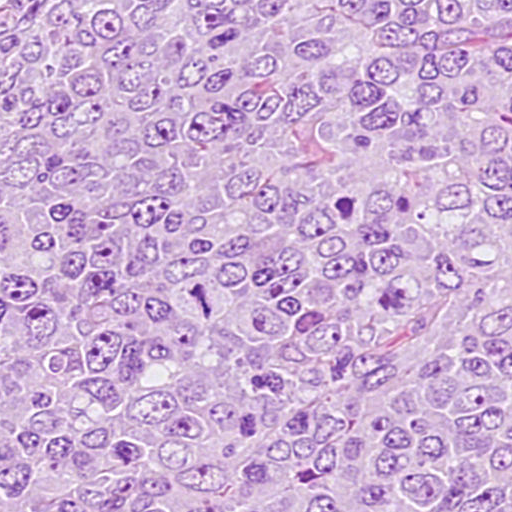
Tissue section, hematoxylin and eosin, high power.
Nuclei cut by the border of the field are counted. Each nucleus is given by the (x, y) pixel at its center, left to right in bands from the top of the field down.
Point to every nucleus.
(3, 27); (8, 42); (27, 17); (30, 50); (60, 12); (69, 61); (86, 38); (107, 23); (118, 50); (142, 17)
(147, 46); (157, 3); (175, 48); (193, 2); (211, 18); (215, 2); (223, 37); (240, 1); (270, 6); (312, 49)
(325, 23); (348, 2); (381, 9); (395, 35); (408, 15); (409, 1); (429, 39); (448, 10); (453, 61); (455, 35)
(484, 3); (503, 57); (505, 3); (9, 101); (10, 76); (26, 95); (32, 114); (59, 102); (77, 117); (86, 84)
(117, 127); (133, 74); (145, 97); (175, 103); (191, 73); (204, 126); (217, 79); (229, 112); (247, 100); (260, 65)
(268, 107); (299, 102); (364, 93); (379, 117); (383, 71); (411, 117); (428, 66); (429, 92); (469, 95); (7, 147)
(20, 173); (32, 145); (42, 176); (52, 161); (63, 176); (92, 170); (150, 135); (166, 128); (170, 181); (244, 182)
(325, 130); (361, 139); (428, 151); (467, 148); (494, 139); (495, 173); (2, 233); (42, 240); (60, 211); (76, 225)
(105, 253); (114, 210); (143, 255); (150, 209); (173, 220); (196, 223); (200, 245); (233, 246); (267, 198); (292, 200)
(315, 223); (331, 246); (344, 206); (373, 233); (379, 201); (402, 204); (453, 197); (499, 206); (1, 307); (18, 287)
(73, 263); (75, 309); (101, 281); (126, 302); (156, 308); (184, 268); (200, 297); (231, 273); (262, 275); (266, 319)
(285, 284); (288, 260); (289, 305); (338, 266); (352, 289); (360, 262); (386, 259); (389, 300); (405, 286); (446, 272)
(39, 322); (55, 362); (72, 358); (84, 327); (114, 354); (158, 351); (184, 333); (267, 382); (292, 352); (308, 321)
(311, 375); (324, 337); (341, 362); (366, 333); (372, 370); (416, 324); (429, 369); (469, 342); (479, 366); (495, 345)
(496, 321); (506, 364); (28, 438); (40, 399); (47, 421); (58, 447); (95, 437); (101, 390); (154, 407); (184, 426)
(190, 388); (223, 412); (248, 424); (298, 423); (304, 447); (327, 427); (353, 447); (380, 422); (397, 438); (403, 403)
(418, 425); (431, 446); (469, 423); (470, 398); (492, 417); (509, 433); (15, 478); (70, 506); (81, 459); (91, 496)
(125, 486); (126, 451); (140, 502); (155, 485); (173, 454); (203, 477); (227, 450); (256, 472); (279, 450); (306, 475)
(321, 504); (325, 458); (376, 494); (390, 462); (422, 487); (483, 501); (501, 457)
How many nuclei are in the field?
The field holds 187 nuclei.